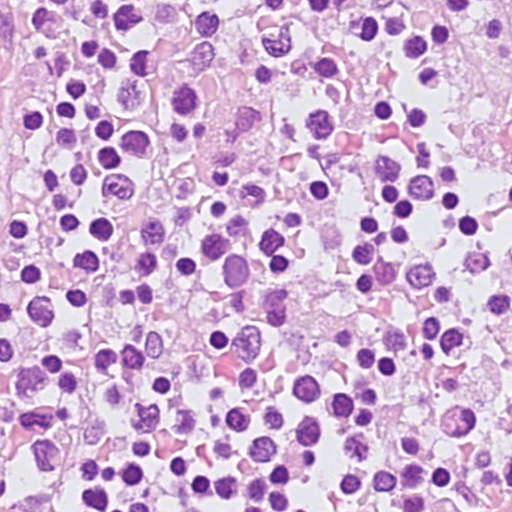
H&E section, 40×.
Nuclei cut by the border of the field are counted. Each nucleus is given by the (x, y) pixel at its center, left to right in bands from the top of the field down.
The field holds 179 nuclei.
Nuclei:
(6, 30) (38, 17) (52, 24) (61, 63) (89, 47) (98, 8) (105, 57) (126, 17) (138, 62) (165, 13)
(201, 56) (206, 22) (245, 51) (273, 2) (278, 41) (317, 3) (368, 28) (394, 24) (414, 46) (439, 33)
(455, 4) (494, 28) (32, 120) (65, 109) (76, 88) (91, 111) (129, 93) (184, 99) (245, 116) (263, 74)
(298, 66) (319, 122) (326, 66) (331, 92) (382, 110) (384, 75) (416, 117) (426, 74) (50, 178) (65, 137)
(77, 174) (103, 129) (107, 157) (116, 186) (134, 141) (177, 131) (182, 190) (198, 129) (220, 177) (223, 158)
(231, 134) (288, 129) (290, 160) (318, 189) (347, 141) (387, 131) (387, 168) (420, 186) (422, 155) (447, 174)
(17, 228) (59, 201) (68, 221) (100, 228) (152, 230) (182, 215) (214, 245) (217, 207) (236, 226) (251, 195)
(270, 241) (292, 219) (329, 236) (362, 252) (368, 224) (378, 238) (389, 192) (399, 234) (403, 207) (449, 200)
(466, 224) (4, 311) (30, 273) (40, 309) (75, 297) (86, 260) (108, 295) (126, 295) (144, 292) (145, 262)
(186, 265) (235, 270) (237, 299) (274, 306) (278, 263) (342, 265) (364, 281) (383, 271) (420, 276) (441, 293)
(476, 261) (498, 302) (3, 383) (4, 350) (31, 381) (51, 362) (67, 381) (105, 360) (132, 357) (136, 333)
(153, 346) (197, 370) (218, 339) (223, 371) (243, 346) (246, 377) (268, 362) (291, 366) (297, 344) (339, 368)
(343, 337) (365, 357) (386, 364) (394, 339) (412, 330) (426, 350) (430, 328) (450, 340) (35, 418) (61, 413)
(94, 430) (112, 395) (141, 447) (144, 418) (161, 384) (166, 442) (184, 421) (215, 392) (238, 419) (252, 403)
(272, 417) (306, 388) (307, 430) (342, 403) (356, 445) (363, 416) (368, 395) (409, 444) (448, 384) (457, 421)
(1, 485) (29, 504) (44, 453) (88, 468) (95, 496) (104, 450) (107, 472) (131, 474) (138, 507) (177, 465)
(200, 483) (202, 452) (222, 449) (226, 486) (245, 466) (253, 508) (256, 489) (262, 449) (278, 500) (279, 474)
(307, 456) (350, 484) (384, 481) (410, 474) (413, 504) (440, 476) (482, 457) (490, 477) (508, 472)